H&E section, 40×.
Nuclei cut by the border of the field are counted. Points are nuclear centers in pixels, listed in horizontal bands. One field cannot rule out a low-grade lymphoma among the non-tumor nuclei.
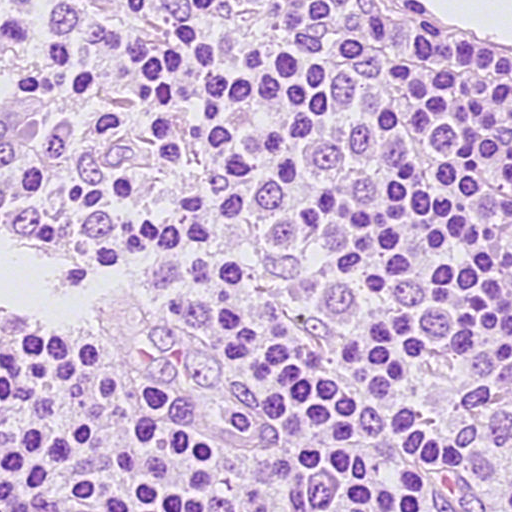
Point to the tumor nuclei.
None.
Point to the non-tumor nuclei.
(12, 30) (20, 1) (58, 53) (62, 18) (111, 39) (135, 4) (137, 50) (171, 59) (177, 8) (185, 33)
(201, 2) (203, 54) (224, 9) (225, 44) (253, 59) (292, 19) (308, 42) (316, 29) (318, 9) (338, 2)
(350, 48) (351, 22) (365, 5) (376, 27) (413, 5) (422, 47) (429, 28) (443, 51) (463, 52) (484, 57)
(27, 83) (46, 84) (81, 82) (106, 122) (121, 102) (143, 91) (151, 68) (160, 127) (162, 93) (183, 93)
(210, 109) (215, 85) (239, 89) (268, 87) (285, 64) (295, 94) (300, 126) (314, 75) (318, 103) (341, 88)
(367, 66) (370, 102) (386, 119) (399, 71) (416, 88) (419, 120) (435, 104) (443, 79) (460, 113) (464, 88)
(474, 107) (479, 86) (487, 120) (500, 92) (502, 66) (509, 113) (2, 128) (5, 152) (28, 131) (31, 179)
(55, 145) (88, 169) (117, 154) (121, 187) (169, 151) (195, 131) (218, 135) (218, 182) (236, 165) (252, 144)
(272, 141) (286, 171) (326, 156) (358, 138) (363, 190) (394, 152) (395, 190) (405, 170) (442, 137) (445, 173)
(467, 142) (467, 185) (469, 165) (487, 147) (504, 135) (507, 171) (509, 152) (25, 221) (46, 233) (75, 192)
(92, 197) (97, 224) (127, 227) (134, 243) (148, 230) (168, 237) (191, 203) (196, 232) (231, 205) (268, 195)
(281, 231) (309, 217) (325, 201) (334, 237) (343, 211) (360, 219) (362, 242) (379, 219) (387, 238) (394, 211)
(420, 202) (435, 238) (441, 207) (455, 225) (459, 207) (470, 235) (486, 206) (487, 234) (506, 207) (75, 275)
(106, 256) (165, 274) (174, 306) (196, 314) (198, 270) (223, 296) (228, 319) (229, 272) (283, 266) (338, 298)
(348, 261) (375, 282) (396, 264) (407, 292) (440, 294) (441, 274) (466, 277) (466, 319) (475, 302) (482, 261)
(490, 288) (506, 260) (8, 364) (14, 324) (32, 344) (37, 369) (56, 347) (65, 370) (88, 355) (145, 355)
(161, 337) (161, 370) (177, 355) (203, 367) (235, 350) (269, 361) (278, 330) (298, 351) (311, 360) (316, 327)
(350, 351) (360, 375) (377, 354) (379, 333) (394, 369) (400, 324) (412, 346) (434, 323) (461, 340) (482, 364)
(488, 320) (503, 351) (506, 324) (506, 372) (3, 388) (6, 437) (22, 393) (31, 439) (43, 407) (75, 390)
(81, 433) (95, 411) (107, 387) (144, 428) (154, 397) (161, 444) (178, 441) (180, 411) (239, 421) (243, 394)
(267, 434) (274, 405) (291, 424) (300, 390) (317, 413) (325, 388) (341, 430) (345, 406) (370, 421) (378, 386)
(402, 419) (413, 441) (465, 435) (475, 397) (500, 426) (4, 489) (11, 461) (17, 505) (35, 475) (42, 504)
(58, 449) (82, 488) (84, 466) (104, 462) (115, 505) (124, 461) (145, 493) (156, 467) (171, 503) (192, 506)
(198, 479) (200, 451) (220, 504) (281, 467) (297, 500) (309, 458) (321, 488) (339, 460) (357, 467) (358, 494)
(384, 450) (384, 500) (408, 503) (411, 480) (429, 451) (441, 502) (447, 483) (451, 455) (470, 502) (480, 466)
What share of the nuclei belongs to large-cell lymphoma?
None of the 250 nuclei belongs to large-cell lymphoma.